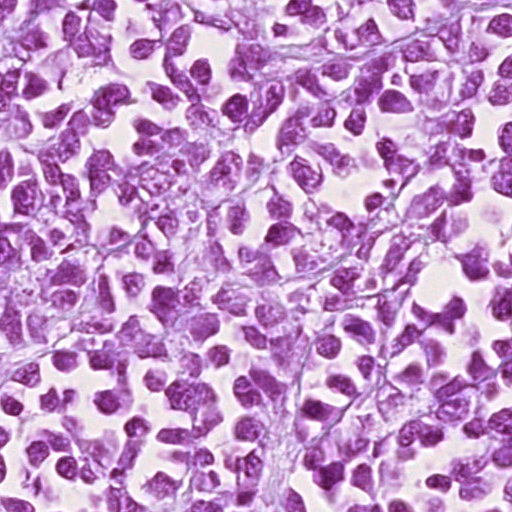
Tissue section, hematoxylin and eosin, high power.
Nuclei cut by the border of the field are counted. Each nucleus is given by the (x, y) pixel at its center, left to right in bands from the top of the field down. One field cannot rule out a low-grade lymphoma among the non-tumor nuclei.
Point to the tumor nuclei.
(6, 9); (32, 40); (40, 10); (78, 36); (104, 8); (142, 48); (165, 15); (177, 42); (247, 60); (279, 29)
(297, 6); (313, 17); (369, 34); (402, 8); (417, 52); (449, 34); (477, 53); (500, 25); (12, 107); (33, 86)
(55, 115); (79, 121); (109, 98); (162, 95); (201, 71); (201, 116); (235, 107); (263, 109); (309, 83); (324, 117)
(336, 69); (355, 122); (373, 74); (394, 101); (423, 81); (464, 123); (470, 86); (499, 94); (505, 68); (5, 168)
(50, 166); (67, 144); (71, 189); (98, 182); (101, 160); (146, 146); (155, 180); (174, 137); (196, 155); (226, 169)
(293, 129); (306, 175); (324, 150); (344, 164); (386, 147); (440, 154); (460, 191); (477, 155); (502, 183); (505, 137)
(505, 163); (6, 251); (11, 226); (24, 196); (35, 244); (77, 218); (117, 235); (127, 193); (144, 247); (237, 218)
(279, 205); (281, 233); (341, 222); (367, 245); (373, 201); (396, 253); (426, 203); (438, 225); (64, 298); (69, 275)
(132, 283); (163, 262); (164, 313); (165, 294); (262, 271); (266, 315); (300, 258); (344, 278); (384, 310); (410, 273)
(473, 264); (501, 269); (501, 303); (11, 321); (27, 375); (37, 327); (64, 360); (102, 359); (154, 380); (192, 364)
(203, 326); (219, 355); (254, 336); (267, 383); (282, 350); (327, 345); (358, 328); (365, 365); (406, 338); (411, 374)
(433, 353); (477, 366); (502, 347); (506, 370); (3, 436); (11, 406); (50, 400); (57, 441); (106, 401); (136, 427)
(174, 436); (181, 394); (245, 392); (246, 429); (314, 409); (343, 385); (409, 432); (430, 436); (453, 400); (491, 424)
(2, 468); (15, 504); (37, 452); (74, 470); (118, 475); (121, 500); (129, 453); (162, 485); (202, 458); (206, 505)
(252, 465); (294, 501); (313, 456); (328, 475); (358, 507); (361, 477); (376, 507); (398, 505); (439, 482); (469, 482)
(502, 453); (507, 490)
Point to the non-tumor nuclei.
(82, 5); (181, 81); (177, 165); (388, 182); (56, 236); (68, 248); (167, 221); (105, 294); (218, 256); (221, 299)
(237, 309); (441, 314); (92, 327); (121, 368); (130, 328); (67, 395); (206, 426); (491, 390); (180, 456); (213, 478)
(244, 497)
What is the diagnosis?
DLBCL.
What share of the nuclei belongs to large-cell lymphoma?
152 of 173 nuclei (88%) belong to lymphoma cells.
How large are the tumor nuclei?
The typical tumor nucleus covers about 2.1 times the area of a non-tumor nucleus.